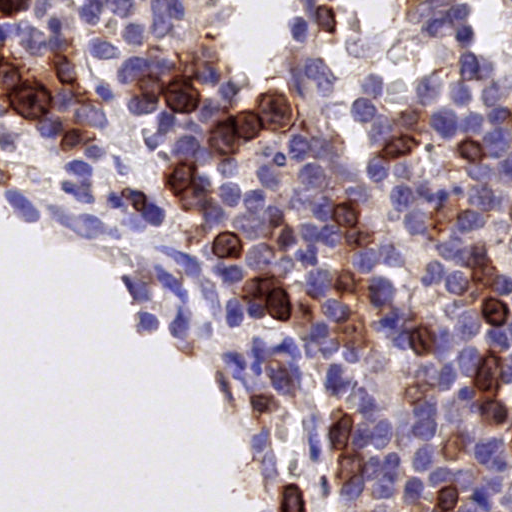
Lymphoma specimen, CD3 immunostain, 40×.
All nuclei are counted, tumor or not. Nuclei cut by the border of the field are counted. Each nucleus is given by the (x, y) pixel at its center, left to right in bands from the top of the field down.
Positive:
(11, 7), (325, 18), (31, 100), (65, 72), (151, 87), (182, 95), (248, 124), (273, 109), (76, 139), (179, 176)
(223, 137), (398, 146), (471, 148), (134, 198), (196, 199), (228, 244), (286, 237), (346, 214), (279, 303), (346, 281)
(495, 311), (279, 376), (422, 340), (489, 370), (262, 404), (341, 431), (417, 390), (452, 446), (493, 412), (292, 498)
(348, 467), (446, 498)
CD3-positive cells: 32 (22% of all counted)